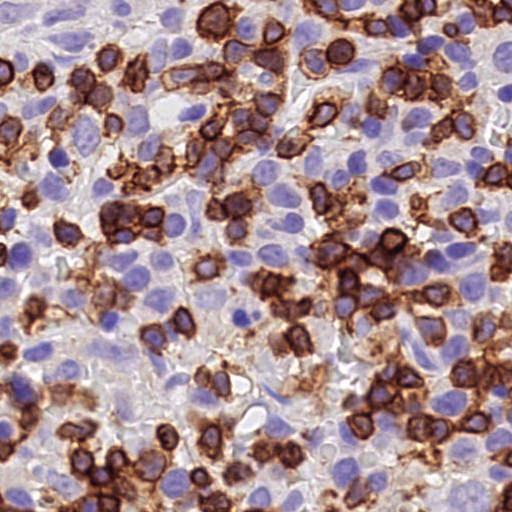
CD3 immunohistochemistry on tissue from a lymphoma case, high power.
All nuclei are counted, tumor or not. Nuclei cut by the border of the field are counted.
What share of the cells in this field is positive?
About 53%, of roughly 200 counted.